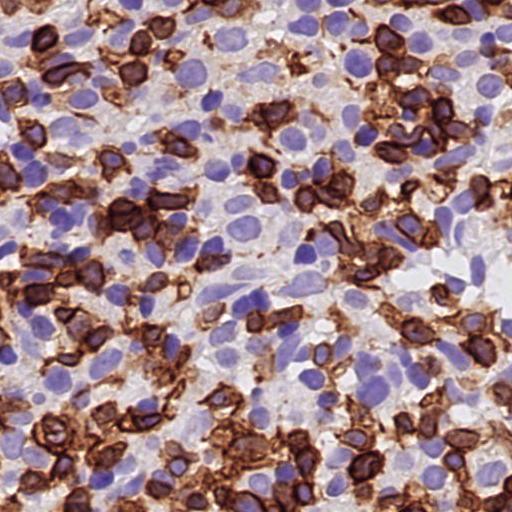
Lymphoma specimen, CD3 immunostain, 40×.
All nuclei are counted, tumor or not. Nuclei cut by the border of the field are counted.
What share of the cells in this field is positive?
About 42%, of roughly 220 counted.